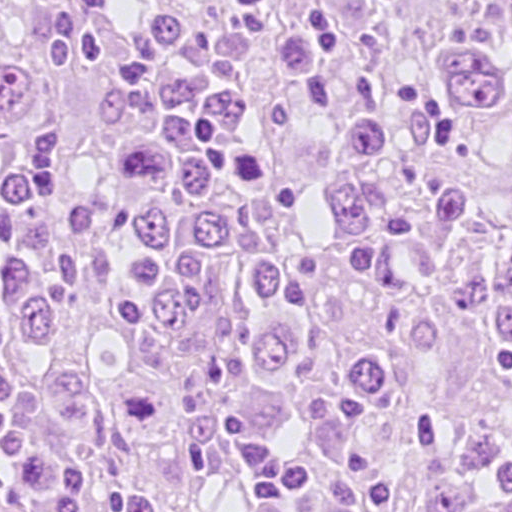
H&E section, 40×.
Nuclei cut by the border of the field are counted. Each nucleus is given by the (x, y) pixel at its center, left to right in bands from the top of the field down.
Nuclei:
(41, 21); (58, 51); (63, 23); (88, 46); (94, 2); (143, 47); (164, 27); (201, 40); (211, 11); (231, 44)
(247, 1); (252, 22); (293, 53); (317, 19); (327, 40); (367, 39); (458, 34); (464, 62); (479, 35); (12, 85)
(112, 105); (131, 71); (140, 101); (176, 92); (217, 102); (224, 67); (234, 111); (278, 114); (317, 89); (365, 92)
(407, 92); (418, 127); (431, 107); (475, 89); (15, 188); (40, 160); (44, 182); (45, 141); (142, 162); (178, 132)
(195, 174); (202, 129); (214, 157); (246, 167); (366, 137); (409, 174); (434, 185); (442, 130); (462, 149); (4, 225)
(36, 236); (79, 218); (98, 201); (120, 217); (152, 228); (175, 195); (209, 228); (242, 214); (248, 240); (260, 209)
(285, 197); (348, 209); (373, 194); (397, 225); (450, 204); (14, 280); (35, 317); (55, 292); (66, 267); (100, 263)
(128, 310); (144, 270); (165, 305); (179, 318); (188, 265); (191, 296); (210, 288); (265, 279); (292, 291); (306, 264)
(360, 257); (385, 269); (392, 317); (461, 303); (476, 289); (70, 382); (146, 343); (152, 360); (192, 342); (214, 371)
(222, 327); (234, 367); (242, 334); (269, 351); (303, 367); (312, 335); (366, 375); (423, 333); (504, 321); (505, 358)
(3, 388); (10, 442); (20, 420); (26, 400); (73, 410); (99, 428); (119, 442); (138, 407); (188, 403); (203, 428)
(232, 424); (317, 408); (350, 407); (383, 400); (424, 429); (11, 496); (31, 469); (67, 505); (72, 479); (111, 466)
(115, 501); (138, 504); (171, 472); (195, 455); (212, 457); (253, 453); (264, 489); (268, 469); (294, 477); (342, 493)
(355, 461); (378, 492); (447, 501); (480, 453); (505, 476)
The field holds 135 nuclei.